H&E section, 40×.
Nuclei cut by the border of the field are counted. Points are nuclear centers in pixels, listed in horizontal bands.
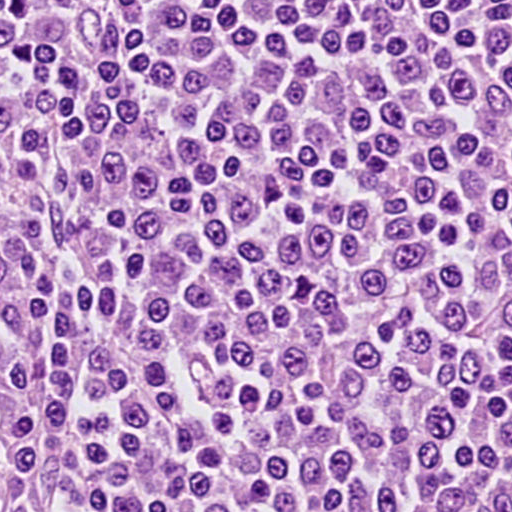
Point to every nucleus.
(1, 3), (5, 32), (18, 7), (23, 51), (44, 53), (49, 29), (90, 27), (109, 38), (126, 1), (132, 38)
(138, 61), (167, 47), (173, 15), (199, 23), (200, 46), (209, 2), (226, 16), (243, 35), (275, 42), (287, 13)
(303, 32), (314, 6), (330, 40), (342, 14), (355, 41), (376, 49), (382, 20), (394, 3), (395, 45), (421, 42)
(428, 2), (438, 21), (442, 58), (457, 4), (464, 37), (497, 39), (499, 11), (3, 117), (40, 73), (45, 100)
(65, 106), (67, 76), (72, 127), (99, 117), (108, 70), (112, 92), (127, 110), (162, 73), (189, 114), (193, 80)
(223, 67), (224, 110), (250, 100), (268, 75), (276, 111), (294, 91), (304, 67), (333, 92), (359, 119), (374, 87)
(392, 114), (407, 68), (437, 95), (461, 85), (497, 98), (508, 75), (27, 170), (29, 140), (60, 179), (86, 180)
(90, 145), (112, 166), (118, 131), (144, 182), (179, 185), (188, 149), (204, 173), (215, 130), (231, 166), (246, 134)
(270, 189), (281, 133), (290, 169), (295, 191), (306, 155), (317, 134), (322, 177), (339, 157), (363, 149), (368, 180)
(376, 164), (385, 143), (418, 160), (423, 189), (428, 128), (436, 157), (467, 144), (470, 182), (484, 156), (14, 249)
(34, 228), (36, 204), (56, 223), (115, 218), (147, 224), (178, 204), (183, 242), (194, 253), (207, 201), (215, 230)
(240, 207), (250, 251), (289, 249), (293, 212), (317, 206), (320, 239), (335, 213), (348, 244), (356, 216), (395, 205)
(398, 229), (408, 254), (427, 222), (447, 234), (449, 201), (473, 220), (499, 198), (500, 239), (1, 268), (10, 314)
(28, 264), (38, 308), (44, 284), (65, 300), (83, 296), (105, 267), (106, 299), (126, 313), (134, 265), (158, 309)
(167, 268), (196, 295), (224, 269), (243, 299), (268, 281), (281, 315), (301, 288), (324, 302), (372, 281), (403, 318)
(429, 288), (450, 277), (455, 317), (474, 309), (488, 274), (508, 313), (19, 375), (36, 337), (38, 367), (59, 354)
(61, 323), (61, 381), (99, 357), (118, 379), (149, 338), (154, 373), (214, 329), (221, 353), (241, 353), (256, 322)
(266, 368), (294, 361), (313, 333), (351, 382), (366, 354), (386, 330), (399, 378), (419, 340), (446, 374), (447, 351)
(468, 368), (488, 382), (505, 346), (506, 375), (23, 426), (56, 412), (84, 425), (96, 388), (101, 422), (129, 441)
(136, 416), (164, 400), (184, 439), (222, 422), (224, 387), (248, 394), (259, 436), (273, 399), (283, 428), (304, 414)
(312, 389), (324, 436), (335, 411), (356, 427), (374, 439), (397, 434), (439, 422), (459, 397), (496, 406), (507, 433)
(15, 486), (24, 458), (50, 472), (66, 483), (69, 459), (76, 497), (95, 451), (97, 499), (116, 474), (127, 504)
(157, 507), (174, 486), (199, 482), (210, 457), (215, 508), (249, 463), (260, 488), (277, 466), (284, 502), (310, 470)
(331, 499), (339, 463), (356, 488), (385, 500), (399, 458), (428, 454), (429, 485), (445, 477), (450, 500), (463, 454)
(488, 455), (503, 503)
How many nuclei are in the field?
The field holds 242 nuclei.